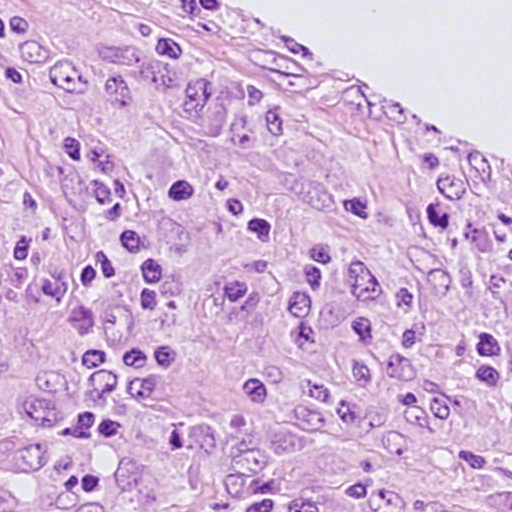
Tissue section, hematoxylin and eosin, high power.
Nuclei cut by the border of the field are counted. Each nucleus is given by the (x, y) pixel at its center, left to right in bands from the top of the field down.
Nuclei:
(1, 28) (18, 24) (32, 51) (119, 53) (143, 29) (167, 47) (190, 6) (205, 26) (209, 4) (295, 46)
(12, 74) (66, 76) (117, 90) (158, 74) (196, 95) (253, 94) (274, 120) (281, 69) (358, 99) (392, 109)
(72, 147) (73, 187) (101, 158) (119, 188) (180, 190) (221, 183) (241, 132) (308, 190) (429, 160) (450, 186)
(480, 164) (22, 247) (29, 200) (45, 233) (74, 228) (100, 192) (113, 212) (130, 239) (172, 234) (233, 205)
(260, 228) (319, 252) (357, 205) (437, 216) (471, 232) (503, 217) (509, 254) (17, 276) (35, 258) (54, 289)
(81, 319) (87, 274) (105, 264) (148, 298) (151, 270) (171, 284) (235, 289) (250, 299) (259, 265) (299, 303)
(312, 275) (333, 314) (362, 282) (403, 298) (430, 268) (465, 276) (496, 282) (51, 380) (92, 357) (102, 380)
(117, 322) (135, 357) (164, 355) (271, 373) (302, 334) (359, 369) (362, 328) (401, 368) (407, 337) (460, 347)
(487, 344) (488, 373) (5, 446) (42, 410) (79, 425) (108, 427) (142, 385) (176, 438) (200, 439) (240, 440)
(254, 389) (286, 442) (307, 414) (314, 389) (346, 410) (370, 421) (394, 442) (409, 398) (417, 417) (438, 391)
(439, 407) (32, 457) (63, 463) (66, 500) (70, 482) (90, 481) (90, 507) (127, 473) (218, 505) (233, 483)
(250, 461) (261, 505) (270, 486) (300, 505) (314, 494) (331, 463) (355, 490) (365, 464) (385, 501) (471, 458)
(500, 500)
The field holds 121 nuclei.